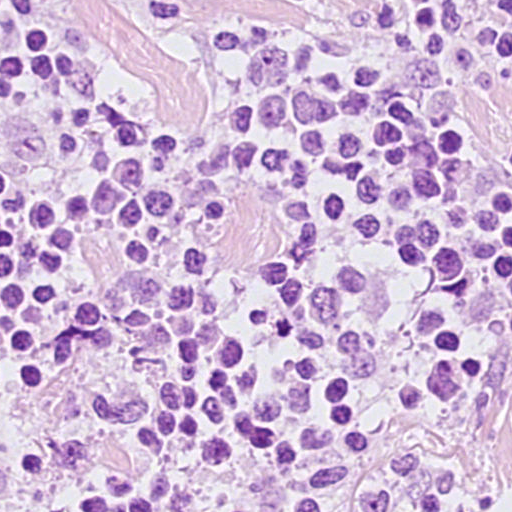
H&E section, 40×.
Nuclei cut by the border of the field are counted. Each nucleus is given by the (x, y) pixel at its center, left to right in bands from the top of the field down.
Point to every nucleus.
(21, 5), (35, 39), (75, 38), (163, 9), (226, 40), (359, 17), (385, 16), (402, 39), (424, 17), (434, 43)
(449, 16), (464, 57), (486, 35), (504, 44), (505, 4), (4, 88), (12, 65), (41, 65), (63, 64), (80, 116)
(83, 82), (109, 114), (243, 117), (268, 67), (271, 110), (311, 108), (330, 81), (354, 102), (366, 76), (399, 111)
(426, 73), (1, 183), (30, 148), (67, 142), (99, 161), (126, 133), (129, 171), (163, 143), (243, 153), (273, 157)
(298, 173), (311, 143), (348, 144), (352, 170), (367, 189), (386, 133), (394, 155), (424, 152), (425, 183), (449, 141)
(4, 238), (13, 202), (44, 215), (61, 238), (76, 206), (105, 197), (130, 212), (136, 250), (156, 201), (213, 209)
(298, 210), (298, 253), (307, 234), (333, 205), (366, 225), (399, 196), (404, 234), (411, 254), (427, 232), (484, 250)
(487, 219), (501, 201), (506, 235), (5, 265), (12, 295), (43, 293), (50, 259), (87, 313), (137, 318), (180, 297)
(194, 260), (208, 303), (258, 316), (273, 271), (290, 291), (324, 302), (350, 279), (446, 262), (455, 287), (503, 265)
(6, 323), (21, 340), (30, 374), (62, 350), (97, 336), (187, 372), (188, 350), (218, 379), (231, 352), (246, 379)
(283, 326), (306, 368), (309, 339), (348, 341), (360, 365), (428, 321), (442, 381), (446, 340), (470, 366), (496, 326)
(496, 366), (101, 406), (132, 411), (149, 439), (165, 421), (169, 395), (187, 425), (188, 396), (212, 408), (228, 397)
(243, 426), (261, 437), (266, 409), (299, 396), (314, 438), (335, 390), (341, 413), (355, 440), (409, 395), (31, 462)
(73, 450), (93, 504), (117, 485), (139, 505), (159, 488), (216, 450), (285, 452), (307, 505), (327, 476), (374, 501)
(404, 464), (419, 483), (430, 503), (445, 482), (484, 502)
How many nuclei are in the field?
The field holds 145 nuclei.